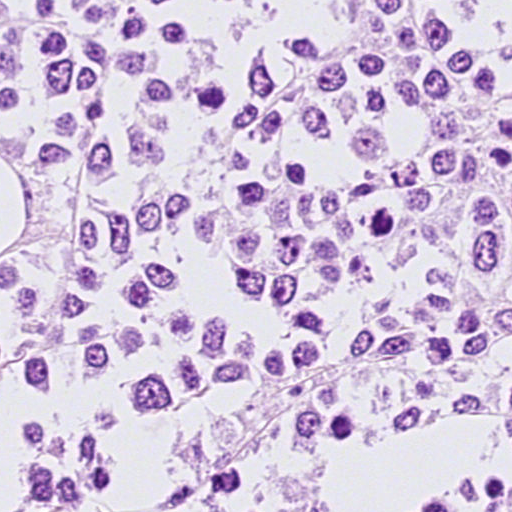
Tissue section, hematoxylin and eosin, high power.
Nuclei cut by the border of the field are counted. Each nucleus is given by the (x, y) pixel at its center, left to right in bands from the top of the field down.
The field holds 112 nuclei.
Nuclei:
(7, 63); (43, 7); (53, 43); (93, 14); (94, 51); (131, 27); (131, 61); (157, 1); (173, 31); (303, 47)
(375, 23); (387, 5); (406, 36); (413, 61); (435, 33); (459, 61); (7, 98); (60, 75); (65, 124); (84, 78)
(95, 109); (158, 89); (211, 97); (245, 115); (260, 81); (271, 121); (313, 119); (331, 76); (371, 64); (374, 99)
(408, 90); (435, 83); (445, 126); (484, 79); (506, 126); (54, 153); (99, 158); (136, 138); (149, 154); (240, 161)
(250, 191); (296, 174); (361, 189); (367, 142); (368, 174); (405, 175); (444, 161); (468, 168); (500, 156); (87, 233)
(148, 216); (176, 204); (205, 228); (249, 243); (281, 211); (289, 248); (304, 203); (326, 249); (329, 204); (344, 230)
(381, 223); (419, 198); (484, 211); (485, 251); (8, 275); (26, 298); (73, 304); (87, 277); (139, 293); (158, 274)
(250, 280); (284, 288); (331, 272); (354, 264); (437, 301); (505, 319); (35, 370); (88, 333); (96, 355); (130, 338)
(181, 325); (189, 374); (214, 333); (229, 372); (274, 361); (305, 353); (309, 320); (361, 342); (388, 322); (394, 345)
(440, 345); (467, 321); (476, 344); (33, 431); (87, 447); (151, 393); (295, 391); (307, 423); (326, 396); (341, 425)
(407, 418); (423, 388); (466, 403); (41, 475); (41, 492); (67, 489); (100, 477); (180, 495); (226, 481); (434, 507)
(468, 491); (493, 488)